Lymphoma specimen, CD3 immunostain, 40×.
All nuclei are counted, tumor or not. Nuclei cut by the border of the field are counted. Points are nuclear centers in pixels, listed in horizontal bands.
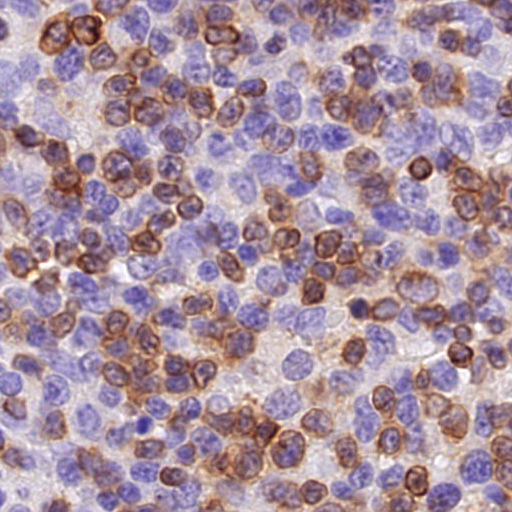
56% of the counted nuclei are positive (123 positive).
Positive:
(2, 29), (55, 36), (86, 29), (102, 57), (140, 57), (186, 25), (219, 12), (220, 34), (223, 55), (247, 43)
(261, 4), (276, 44), (279, 14), (306, 7), (360, 55), (448, 39), (470, 46), (501, 9), (118, 85), (118, 112)
(149, 111), (174, 90), (202, 102), (229, 113), (251, 87), (340, 106), (365, 76), (366, 116), (421, 72), (444, 82)
(505, 106), (28, 136), (55, 151), (66, 180), (116, 165), (125, 187), (144, 173), (169, 168), (172, 139), (278, 138)
(309, 165), (361, 158), (361, 177), (420, 167), (445, 162), (467, 180), (15, 212), (40, 249), (66, 251), (89, 237)
(145, 243), (160, 221), (167, 193), (190, 206), (255, 230), (278, 205), (285, 237), (326, 242), (348, 253), (375, 194)
(466, 206), (482, 241), (503, 217), (4, 310), (19, 262), (91, 263), (198, 304), (230, 266), (311, 292), (324, 269)
(346, 276), (359, 308), (386, 308), (418, 287), (431, 316), (461, 312), (478, 293), (27, 365), (61, 324), (116, 374)
(117, 322), (117, 347), (144, 368), (147, 338), (174, 364), (177, 383), (203, 371), (218, 326), (238, 343), (354, 351)
(422, 378), (460, 355), (462, 333), (478, 370), (494, 352), (496, 324), (17, 407), (55, 427), (175, 430), (245, 418)
(265, 433), (318, 422), (384, 400), (389, 440), (434, 404), (453, 421), (500, 414), (501, 445), (10, 456), (57, 505)
(85, 462), (110, 473), (148, 448), (172, 476), (186, 454), (248, 463), (282, 493), (288, 448), (313, 491), (329, 507)
(347, 451), (416, 480), (505, 474)